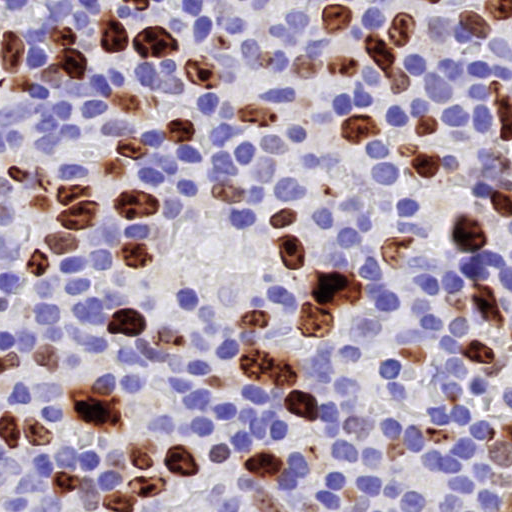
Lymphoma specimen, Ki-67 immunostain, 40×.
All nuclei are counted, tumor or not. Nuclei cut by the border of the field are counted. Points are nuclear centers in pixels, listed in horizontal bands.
30% of the counted nuclei are positive (80 of 268).
Positive:
(11, 51); (63, 36); (71, 62); (112, 34); (141, 3); (155, 41); (220, 41); (266, 59); (334, 18); (379, 51)
(401, 28); (432, 0); (473, 23); (498, 8); (19, 83); (51, 75); (125, 100); (202, 73); (257, 113); (306, 66)
(341, 65); (358, 127); (399, 80); (426, 125); (502, 108); (16, 172); (41, 176); (70, 191); (112, 167); (130, 148)
(179, 130); (406, 150); (426, 163); (504, 184); (5, 212); (40, 201); (61, 241); (78, 215); (135, 203); (136, 253)
(227, 192); (282, 218); (290, 251); (394, 249); (468, 232); (501, 202); (37, 261); (254, 319); (327, 284); (485, 302)
(8, 361); (47, 356); (126, 322); (168, 338); (257, 363); (284, 374); (314, 320); (414, 354); (477, 351); (494, 367)
(9, 429); (36, 432); (94, 410); (302, 405); (438, 434); (507, 431); (63, 482); (88, 492); (116, 458); (118, 502)
(139, 458); (147, 484); (179, 460); (220, 452); (264, 465); (264, 501); (309, 506); (349, 494); (395, 449); (500, 453)
Negative:
(16, 4); (35, 35); (36, 56); (58, 8); (81, 19); (91, 4); (123, 11); (175, 25); (192, 6); (200, 30)
(225, 59); (234, 24); (250, 52); (258, 3); (279, 61); (283, 34); (297, 19); (316, 46); (356, 32); (373, 18)
(414, 63); (437, 28); (460, 34); (499, 47); (15, 113); (38, 91); (44, 107); (46, 124); (63, 109); (79, 88)
(93, 108); (101, 85); (116, 76); (147, 76); (168, 66); (171, 84); (207, 103); (225, 109); (227, 76); (279, 94)
(342, 104); (362, 96); (370, 76); (395, 116); (418, 106); (437, 86); (450, 67); (454, 115); (477, 92); (478, 68)
(481, 118); (501, 71); (5, 185); (13, 138); (47, 142); (69, 130); (70, 171); (116, 128); (149, 159); (151, 176)
(152, 137); (168, 163); (186, 187); (187, 153); (216, 174); (222, 133); (223, 161); (244, 152); (262, 169); (273, 145)
(288, 189); (296, 132); (310, 160); (329, 160); (376, 149); (385, 172); (450, 163); (481, 189); (486, 156); (106, 233)
(136, 230); (172, 207); (242, 217); (254, 195); (323, 217); (347, 236); (352, 202); (364, 222); (406, 206); (410, 228)
(3, 303); (7, 281); (44, 288); (45, 312); (73, 263); (77, 286); (79, 310); (93, 304); (97, 319); (100, 259)
(113, 297); (186, 297); (255, 300); (282, 295); (337, 259); (371, 269); (373, 289); (386, 301); (420, 304); (427, 282)
(449, 280); (471, 268); (489, 258); (506, 277); (5, 339); (25, 340); (52, 332); (87, 339); (129, 356); (133, 383)
(149, 350); (175, 362); (198, 341); (198, 366); (227, 349); (320, 363); (349, 353); (364, 328); (389, 368); (414, 335)
(431, 321); (449, 343); (456, 367); (458, 325); (19, 393); (47, 390); (52, 413); (103, 385); (160, 424); (179, 384)
(197, 399); (201, 426); (224, 410); (242, 440); (247, 414); (253, 393); (261, 423); (277, 429); (329, 412); (331, 430)
(345, 386); (358, 425); (389, 427); (397, 390); (413, 437); (438, 414); (451, 389); (459, 413); (478, 384); (479, 429)
(508, 396); (8, 468); (16, 504); (31, 483); (43, 464); (50, 504); (66, 457); (89, 460); (110, 480); (229, 504)
(246, 482); (286, 481); (297, 464); (327, 499); (335, 481); (343, 450); (361, 504); (369, 483); (371, 457); (393, 488)
(411, 501); (431, 460); (450, 465); (450, 503); (460, 483); (463, 448); (481, 471); (487, 499)